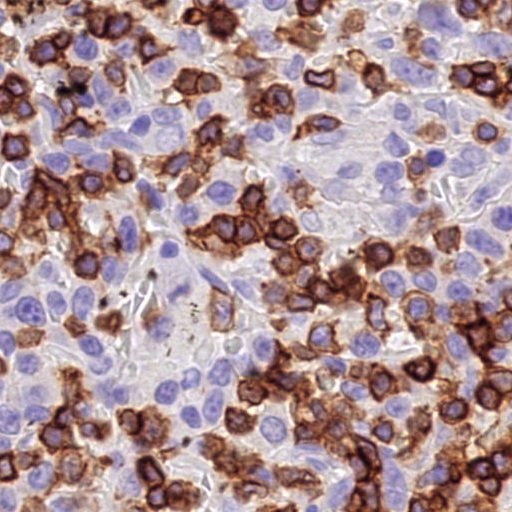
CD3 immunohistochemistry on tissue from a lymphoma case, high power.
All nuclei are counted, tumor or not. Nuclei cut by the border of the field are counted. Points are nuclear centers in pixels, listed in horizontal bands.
54% of the counted nuclei are positive (119 of 219).
Positive:
(43, 52), (61, 39), (97, 21), (118, 25), (148, 48), (150, 2), (193, 16), (206, 2), (221, 20), (308, 6)
(354, 22), (357, 59), (469, 5), (485, 1), (4, 100), (14, 86), (24, 107), (67, 105), (79, 74), (115, 71)
(186, 79), (207, 81), (251, 65), (282, 98), (321, 78), (326, 122), (373, 76), (461, 75), (482, 67), (487, 85)
(508, 85), (14, 146), (53, 186), (77, 128), (91, 183), (122, 174), (176, 162), (189, 184), (200, 164), (209, 132)
(234, 144), (303, 129), (416, 165), (486, 131), (4, 196), (5, 243), (34, 201), (55, 218), (224, 227), (246, 231)
(250, 198), (273, 242), (284, 228), (307, 247), (379, 253), (447, 238), (11, 265), (85, 264), (221, 311), (274, 292)
(284, 264), (299, 301), (304, 274), (321, 289), (336, 298), (342, 275), (356, 289), (376, 313), (418, 256), (508, 298)
(28, 336), (74, 325), (114, 320), (289, 380), (302, 351), (320, 335), (324, 378), (334, 364), (380, 382), (420, 368)
(479, 335), (495, 354), (502, 379), (504, 328), (51, 436), (64, 416), (88, 429), (130, 420), (150, 429), (211, 446)
(237, 419), (250, 391), (303, 432), (318, 407), (336, 428), (341, 408), (383, 430), (455, 410), (487, 395), (5, 467)
(24, 459), (72, 466), (150, 472), (156, 497), (173, 491), (255, 488), (260, 473), (289, 475), (355, 502), (358, 466)
(368, 450), (371, 494), (416, 506), (437, 501), (454, 472), (466, 507), (479, 468), (489, 485), (498, 460)
Negative:
(1, 16), (85, 47), (125, 49), (188, 41), (234, 2), (265, 38), (273, 4), (386, 42), (430, 48), (438, 19)
(493, 43), (50, 108), (84, 99), (101, 89), (118, 107), (140, 125), (161, 69), (163, 115), (202, 110), (282, 122)
(294, 66), (306, 97), (401, 111), (412, 71), (436, 105), (470, 114), (22, 164), (26, 178), (56, 162), (76, 147)
(98, 161), (119, 139), (142, 185), (169, 136), (221, 191), (264, 130), (326, 137), (349, 169), (389, 170), (396, 144)
(434, 157), (460, 167), (473, 155), (501, 145), (128, 232), (155, 198), (168, 249), (188, 214), (277, 204), (301, 193)
(310, 220), (387, 193), (484, 193), (484, 242), (502, 217), (10, 289), (30, 311), (45, 268), (56, 301), (83, 301)
(107, 267), (213, 278), (242, 286), (392, 283), (417, 307), (425, 279), (441, 311), (458, 290), (468, 263), (486, 308)
(496, 286), (6, 342), (27, 363), (90, 344), (100, 364), (158, 326), (191, 377), (220, 371), (246, 364), (261, 347)
(364, 344), (456, 347), (4, 442), (8, 419), (35, 413), (121, 393), (166, 391), (190, 416), (213, 405), (272, 428)
(351, 389), (397, 405), (6, 499), (41, 475), (63, 504), (130, 482), (317, 464), (338, 493), (394, 486), (434, 477)